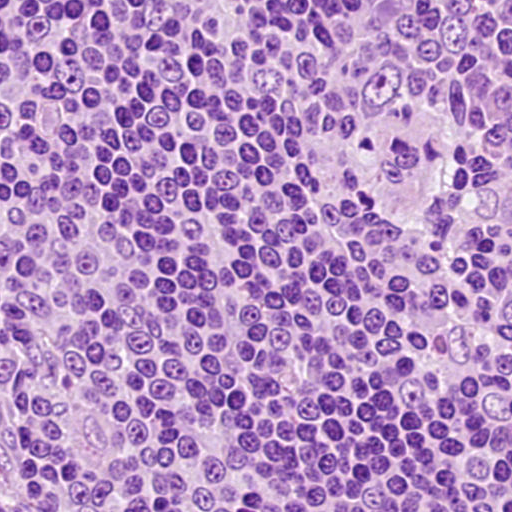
H&E section, 40×.
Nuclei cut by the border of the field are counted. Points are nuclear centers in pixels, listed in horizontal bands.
Nuclei:
(2, 2), (2, 41), (15, 43), (28, 7), (37, 27), (42, 61), (54, 10), (67, 46), (73, 8), (78, 30)
(92, 57), (94, 1), (99, 20), (102, 37), (114, 52), (118, 9), (132, 42), (135, 1), (137, 19), (153, 41)
(154, 23), (157, 5), (170, 26), (170, 47), (180, 9), (197, 38), (209, 48), (210, 24), (239, 48), (254, 35)
(256, 17), (257, 56), (272, 43), (275, 6), (280, 22), (285, 59), (297, 5), (300, 30), (313, 17), (322, 35)
(328, 6), (343, 32), (351, 4), (375, 23), (383, 42), (399, 51), (407, 27), (422, 6), (428, 49), (431, 19)
(453, 33), (458, 6), (465, 62), (484, 24), (504, 41), (506, 12), (3, 72), (4, 116), (26, 108), (36, 87)
(53, 91), (69, 74), (70, 105), (91, 97), (101, 118), (110, 73), (123, 84), (123, 116), (130, 67), (136, 107)
(144, 91), (150, 78), (156, 116), (169, 68), (170, 99), (181, 88), (194, 64), (194, 120), (197, 99), (215, 72)
(215, 108), (232, 99), (236, 71), (247, 124), (251, 102), (267, 79), (267, 104), (276, 123), (286, 107), (293, 126)
(306, 65), (311, 116), (317, 85), (328, 122), (333, 101), (346, 126), (351, 94), (382, 85), (405, 111), (415, 82)
(432, 93), (443, 64), (456, 102), (476, 82), (476, 117), (502, 97), (508, 68), (509, 122), (3, 191), (6, 148)
(8, 171), (21, 188), (25, 131), (33, 167), (38, 145), (55, 161), (66, 134), (70, 165), (70, 188), (85, 131)
(101, 174), (102, 153), (110, 137), (119, 187), (120, 165), (130, 139), (137, 183), (144, 132), (147, 169), (159, 159)
(166, 141), (166, 188), (181, 175), (187, 152), (198, 175), (208, 156), (224, 133), (224, 179), (229, 155), (243, 170)
(248, 152), (262, 175), (265, 141), (274, 160), (291, 147), (303, 173), (312, 157), (314, 184), (350, 180), (365, 143)
(390, 171), (398, 145), (406, 160), (429, 151), (459, 154), (459, 178), (480, 164), (482, 177), (496, 133), (3, 253)
(16, 216), (16, 245), (36, 233), (41, 193), (53, 204), (67, 226), (75, 210), (91, 194), (106, 231), (109, 201)
(124, 216), (124, 247), (143, 218), (143, 239), (152, 203), (163, 224), (166, 244), (190, 199), (191, 228), (198, 248)
(210, 198), (225, 218), (228, 201), (230, 235), (243, 235), (246, 251), (247, 193), (257, 220), (269, 236), (271, 201)
(284, 230), (293, 194), (298, 223), (309, 215), (309, 244), (325, 255), (329, 213), (347, 207), (355, 226), (355, 250)
(364, 198), (370, 217), (374, 236), (388, 253), (407, 252), (433, 210), (435, 244), (442, 225), (454, 199), (474, 234)
(485, 245), (486, 202), (493, 230), (504, 248), (11, 310), (13, 282), (24, 265), (32, 303), (42, 274), (59, 298)
(61, 262), (71, 282), (78, 304), (86, 262), (94, 299), (124, 293), (129, 316), (137, 278), (144, 259), (164, 284)
(166, 265), (166, 303), (185, 279), (186, 297), (195, 262), (195, 316), (204, 299), (207, 279), (213, 317), (225, 276)
(230, 306), (241, 267), (248, 314), (253, 290), (261, 279), (268, 256), (273, 299), (282, 317), (291, 291), (294, 256)
(301, 277), (311, 301), (316, 271), (333, 286), (335, 305), (337, 264), (351, 290), (353, 314), (361, 273), (375, 267)
(394, 301), (398, 283), (426, 263), (437, 296), (458, 265), (458, 298), (474, 279), (479, 261), (481, 309), (497, 277)
(508, 311), (2, 336), (5, 369), (18, 379), (22, 335), (34, 354), (50, 358), (63, 329), (66, 381), (74, 362)
(84, 333), (94, 352), (102, 382), (111, 320), (111, 361), (134, 380), (139, 342), (145, 366), (153, 326), (168, 347)
(170, 321), (173, 368), (191, 340), (210, 363), (216, 341), (225, 380), (245, 350), (257, 331), (259, 359), (275, 362)
(278, 338), (302, 321), (306, 341), (315, 361), (321, 345), (333, 380), (335, 360), (340, 333), (357, 338), (367, 357)
(374, 320), (374, 380), (387, 346), (389, 376), (392, 329), (403, 365), (416, 339), (430, 380), (439, 343), (457, 345)
(481, 352), (485, 379), (501, 382), (504, 363), (505, 331), (8, 437), (21, 401), (23, 436), (40, 406), (51, 430)
(60, 408), (89, 393), (94, 433), (117, 438), (120, 410), (135, 431), (144, 405), (161, 388), (164, 416), (167, 435)
(185, 414), (186, 446), (194, 388), (203, 407), (216, 396), (226, 417), (235, 398), (243, 420), (248, 440), (254, 408)
(262, 385), (264, 427), (273, 408), (284, 430), (306, 431), (307, 387), (308, 408), (326, 402), (333, 429), (343, 405)
(354, 426), (359, 387), (365, 411), (375, 444), (376, 423), (382, 399), (389, 431), (392, 412), (409, 420), (410, 391)
(414, 439), (425, 411), (438, 429), (445, 407), (450, 446), (466, 406), (468, 386), (474, 420), (479, 437), (496, 406)
(499, 438), (4, 458), (27, 468), (33, 489), (39, 448), (48, 473), (48, 503), (57, 454), (68, 471), (78, 492)
(87, 508), (89, 475), (100, 491), (117, 469), (130, 462), (133, 483), (137, 505), (147, 456), (159, 484), (160, 503)
(164, 456), (175, 499), (176, 481), (202, 499), (213, 469), (220, 509), (228, 492), (236, 458), (243, 510), (251, 499)
(263, 468), (270, 507), (273, 450), (279, 485), (289, 457), (295, 507), (308, 454), (312, 474), (315, 495), (326, 463)
(333, 486), (340, 507), (343, 464), (352, 488), (357, 509), (361, 451), (361, 472), (373, 497), (379, 464), (389, 505)
(396, 448), (396, 484), (407, 466), (411, 501), (419, 482), (424, 456), (435, 491), (436, 507), (444, 477), (453, 494)
(472, 491), (477, 467), (482, 508), (496, 488), (501, 470), (507, 506), (509, 456)
The field holds 447 nuclei.